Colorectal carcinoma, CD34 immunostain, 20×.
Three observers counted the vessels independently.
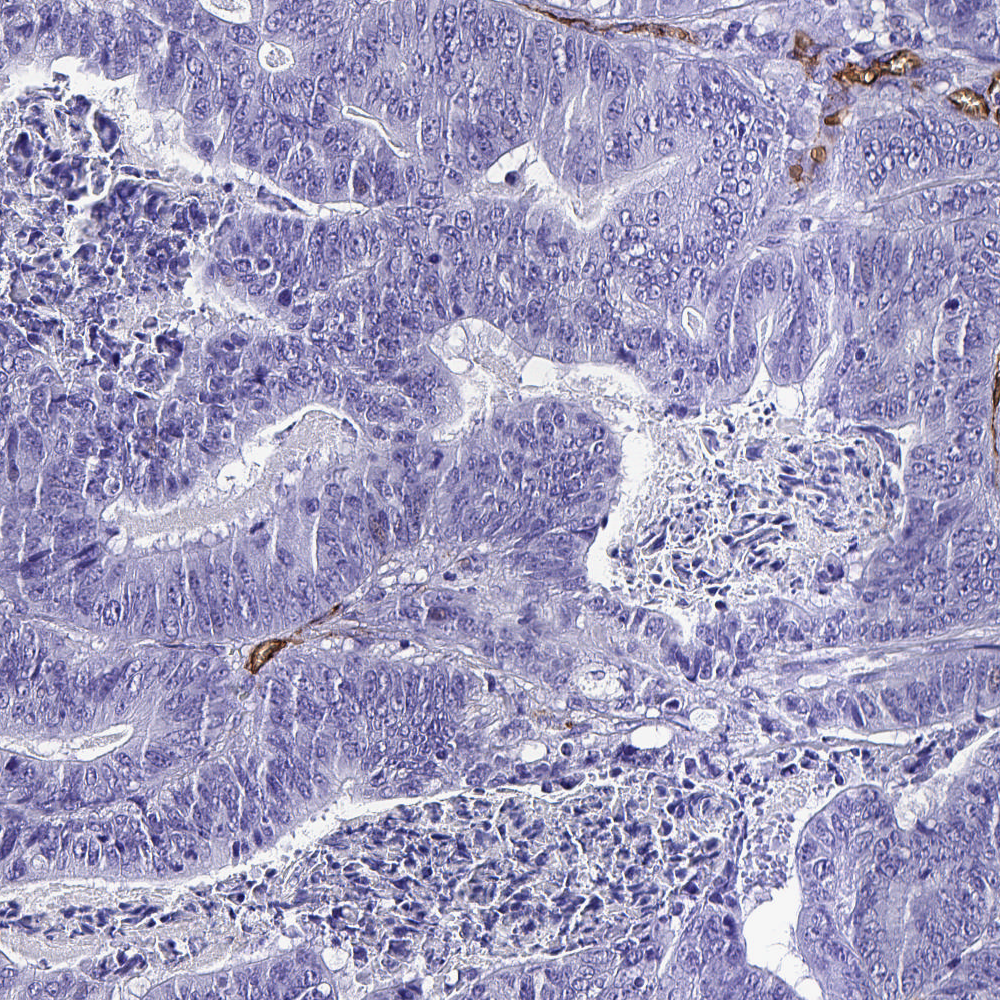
Vessel count, median: 10
Range across observers: 4 to 11
Microvessel density: about 40 per mm²